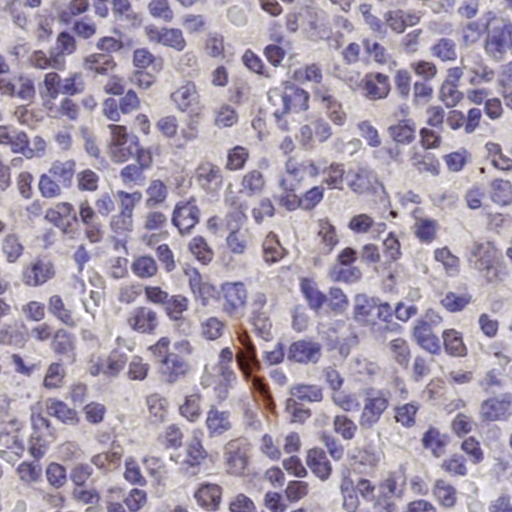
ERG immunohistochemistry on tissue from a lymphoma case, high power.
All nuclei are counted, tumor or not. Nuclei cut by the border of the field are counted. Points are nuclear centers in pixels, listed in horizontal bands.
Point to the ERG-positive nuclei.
(39, 59), (42, 26), (57, 60), (78, 6), (99, 62), (108, 43), (189, 63), (214, 43), (236, 15), (254, 62)
(271, 7), (274, 54), (291, 21), (315, 22), (336, 39), (342, 3), (403, 17), (434, 5), (439, 26), (6, 86)
(29, 115), (51, 109), (52, 83), (114, 84), (141, 77), (143, 123), (192, 123), (220, 75), (225, 116), (239, 90)
(260, 123), (287, 98), (313, 72), (333, 109), (346, 75), (374, 85), (401, 110), (423, 68), (434, 114), (450, 87)
(454, 119), (481, 75), (492, 107), (4, 176), (12, 137), (24, 183), (87, 180), (117, 134), (118, 154), (144, 156)
(180, 181), (209, 178), (236, 157), (252, 181), (286, 144), (304, 134), (333, 175), (369, 190), (402, 130), (425, 162)
(428, 137), (496, 155), (1, 224), (11, 247), (62, 215), (88, 213), (94, 233), (121, 223), (185, 214), (200, 249)
(233, 198), (272, 248), (290, 201), (326, 233), (347, 255), (361, 222), (370, 251), (392, 245), (442, 197), (495, 222)
(3, 308), (35, 310), (95, 277), (116, 266), (129, 290), (143, 319), (155, 293), (175, 307), (210, 291), (257, 301)
(414, 292), (446, 258), (488, 261), (14, 334), (42, 332), (54, 376), (65, 344), (95, 363), (114, 361), (137, 368)
(159, 346), (205, 377), (224, 374), (243, 364), (247, 348), (262, 325), (366, 365), (400, 351), (453, 342), (460, 375)
(491, 378), (502, 359), (3, 404), (12, 433), (36, 445), (41, 422), (78, 391), (93, 411), (156, 406), (191, 406)
(261, 386), (296, 411), (344, 426), (400, 387), (433, 388), (454, 405), (461, 425), (9, 456), (19, 506), (54, 499)
(70, 450), (81, 472), (94, 508), (108, 456), (135, 498), (155, 468), (195, 451), (208, 496), (238, 456), (274, 475)
(294, 465), (295, 490), (318, 462), (366, 454), (366, 488), (397, 482), (443, 491)
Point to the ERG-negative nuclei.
(18, 16), (33, 2), (65, 16), (65, 42), (84, 26), (100, 7), (121, 8), (142, 57), (158, 63), (160, 9)
(166, 36), (187, 1), (194, 21), (275, 31), (288, 0), (342, 22), (351, 52), (372, 19), (378, 54), (410, 41)
(444, 48), (468, 7), (475, 28), (499, 39), (3, 65), (23, 86), (70, 108), (72, 84), (88, 102), (110, 108)
(129, 102), (166, 125), (185, 95), (283, 124), (403, 81), (421, 88), (472, 118), (476, 95), (505, 82), (17, 160)
(28, 152), (39, 145), (48, 185), (63, 140), (63, 170), (92, 147), (132, 175), (133, 142), (290, 182), (291, 165)
(309, 167), (321, 129), (369, 133), (387, 153), (457, 158), (35, 207), (48, 238), (104, 203), (127, 201), (155, 220)
(156, 192), (214, 222), (234, 219), (235, 242), (263, 209), (311, 197), (407, 197), (425, 228), (474, 195), (501, 192)
(509, 253), (2, 288), (38, 271), (60, 309), (80, 256), (95, 297), (144, 266), (165, 256), (193, 280), (233, 293)
(299, 318), (311, 291), (336, 300), (346, 273), (361, 306), (384, 312), (405, 311), (432, 316), (455, 300), (23, 365)
(173, 366), (183, 346), (211, 327), (226, 355), (274, 354), (278, 376), (303, 351), (333, 377), (378, 332), (394, 327)
(419, 368), (426, 337), (488, 324), (61, 411), (173, 435), (217, 421), (219, 392), (269, 447), (292, 441), (307, 392)
(332, 445), (346, 399), (372, 411), (374, 392), (405, 413), (434, 440), (490, 431), (496, 406), (30, 470), (55, 474)
(86, 493), (113, 506), (131, 463), (133, 477), (179, 509), (241, 503), (273, 501), (299, 509), (348, 493), (386, 502)
(418, 485), (420, 506), (454, 465), (472, 449), (500, 503)
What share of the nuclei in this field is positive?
52%: 147 of 282.